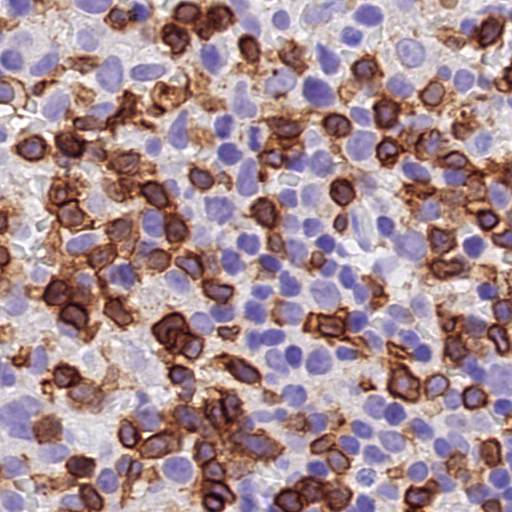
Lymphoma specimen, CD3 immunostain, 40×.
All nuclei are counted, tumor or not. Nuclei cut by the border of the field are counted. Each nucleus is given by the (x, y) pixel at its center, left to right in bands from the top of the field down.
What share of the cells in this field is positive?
41% (94 positive).
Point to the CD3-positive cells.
(117, 15); (176, 41); (185, 11); (203, 26); (221, 16); (248, 47); (293, 56); (489, 30); (5, 91); (86, 123)
(122, 110); (169, 96); (282, 125); (337, 124); (365, 68); (432, 93); (463, 126); (504, 80); (32, 148); (66, 186)
(69, 144); (95, 153); (125, 162); (201, 178); (272, 157); (386, 149); (432, 142); (455, 158); (475, 190); (2, 221)
(3, 255); (70, 213); (101, 255); (114, 192); (118, 228); (130, 242); (154, 193); (174, 229); (264, 212); (275, 240)
(340, 222); (342, 192); (441, 240); (486, 219); (502, 238); (55, 292); (74, 314); (117, 311); (158, 259); (189, 264)
(217, 290); (317, 259); (445, 267); (501, 310); (65, 375); (167, 325); (179, 372); (193, 347); (228, 331); (243, 371)
(330, 323); (396, 350); (404, 382); (450, 323); (455, 348); (499, 337); (47, 428); (127, 434); (160, 444); (187, 390)
(191, 420); (215, 413); (231, 406); (238, 436); (247, 422); (261, 446); (322, 444); (435, 386); (474, 397); (80, 465)
(90, 496); (122, 463); (135, 469); (204, 453); (211, 502); (213, 472); (221, 491); (288, 500); (311, 488); (337, 461)
(337, 494); (417, 497); (491, 451); (491, 506)